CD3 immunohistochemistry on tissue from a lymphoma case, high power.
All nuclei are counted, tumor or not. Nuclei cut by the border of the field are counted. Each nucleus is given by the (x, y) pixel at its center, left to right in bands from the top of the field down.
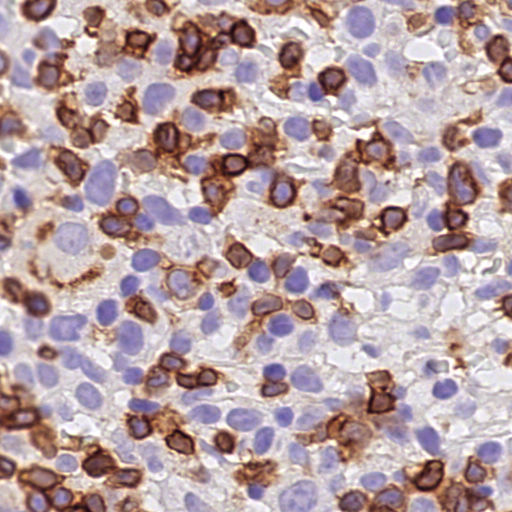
Positive:
(2, 62); (38, 7); (93, 16); (137, 39); (155, 7); (185, 63); (189, 38); (205, 59); (221, 39); (225, 21)
(242, 32); (277, 2); (289, 54); (320, 18); (416, 20); (466, 10); (497, 49); (10, 122); (48, 75); (66, 117)
(125, 110); (208, 98); (266, 125); (331, 78); (506, 70); (70, 164); (80, 137); (98, 130); (143, 160); (167, 136)
(233, 163); (263, 154); (321, 128); (346, 178); (380, 150); (454, 138); (461, 185); (3, 242); (72, 202); (111, 224)
(128, 204); (214, 196); (238, 254); (282, 193); (329, 214); (332, 254); (349, 206); (393, 219); (449, 241); (455, 218)
(507, 194); (13, 288); (35, 303); (145, 310); (179, 282); (207, 267); (226, 288); (267, 303); (282, 263); (301, 309)
(507, 304); (158, 378); (170, 362); (186, 380); (208, 377); (379, 379); (8, 402); (26, 418); (43, 444); (139, 425)
(168, 420); (180, 442); (224, 440); (274, 388); (354, 430); (380, 401); (5, 466); (36, 501); (39, 478); (62, 498)
(80, 509); (94, 503); (99, 464); (126, 476); (258, 472); (352, 499); (390, 495); (430, 474); (461, 504); (476, 473)
(480, 505)
47% of the counted nuclei are positive (91 positive).